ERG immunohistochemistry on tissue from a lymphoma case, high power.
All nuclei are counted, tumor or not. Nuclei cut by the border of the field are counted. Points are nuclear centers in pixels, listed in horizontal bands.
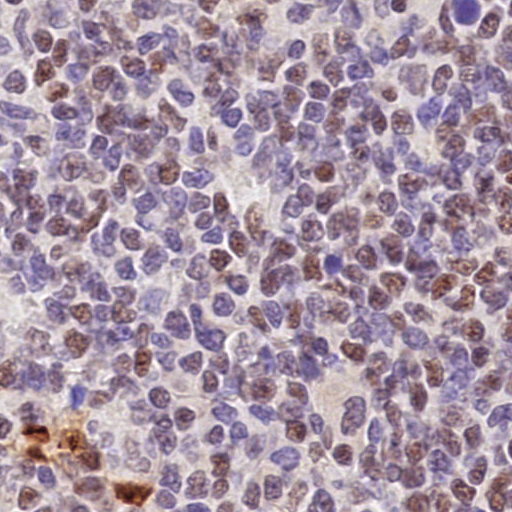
Positive:
(13, 1), (22, 30), (41, 39), (58, 19), (60, 52), (86, 4), (91, 27), (100, 47), (120, 38), (145, 8)
(157, 61), (205, 51), (206, 27), (207, 4), (231, 41), (253, 27), (300, 12), (321, 45), (342, 40), (350, 15)
(381, 7), (398, 5), (400, 47), (446, 17), (446, 43), (464, 55), (488, 26), (504, 56), (506, 34), (14, 81)
(43, 70), (55, 90), (63, 110), (102, 76), (109, 118), (118, 90), (132, 66), (138, 122), (147, 84), (172, 114)
(212, 84), (224, 101), (225, 65), (250, 102), (261, 119), (270, 67), (291, 97), (297, 73), (318, 89), (331, 124)
(334, 70), (340, 97), (378, 119), (389, 93), (401, 122), (413, 79), (441, 77), (469, 74), (484, 112), (507, 97)
(3, 181), (24, 177), (37, 144), (72, 164), (118, 191), (131, 176), (140, 143), (152, 172), (158, 129), (169, 172)
(171, 147), (212, 137), (261, 167), (267, 145), (284, 130), (324, 171), (354, 172), (362, 152), (409, 182), (443, 131)
(451, 180), (453, 146), (482, 179), (486, 133), (504, 160), (2, 215), (16, 218), (17, 196), (21, 242), (35, 206)
(55, 252), (58, 225), (76, 205), (93, 216), (130, 237), (175, 201), (198, 201), (204, 220), (219, 202), (228, 222)
(237, 243), (254, 222), (278, 252), (292, 206), (305, 193), (312, 229), (329, 197), (334, 225), (352, 225), (372, 220)
(386, 202), (392, 247), (402, 223), (426, 224), (457, 204), (501, 255), (502, 199), (504, 223), (64, 294), (75, 268)
(80, 312), (123, 292), (123, 313), (152, 258), (197, 266), (219, 259), (237, 282), (240, 318), (258, 318), (278, 279)
(293, 312), (312, 267), (314, 302), (335, 286), (339, 310), (353, 272), (357, 295), (366, 256), (378, 297), (393, 282)
(410, 260), (416, 310), (423, 284), (426, 268), (443, 284), (465, 266), (465, 296), (485, 272), (493, 297), (7, 372)
(33, 374), (37, 342), (56, 376), (60, 352), (75, 341), (121, 363), (122, 383), (142, 335), (142, 360), (191, 362)
(209, 380), (219, 362), (232, 383), (242, 346), (263, 362), (287, 362), (353, 350), (357, 327), (370, 377), (379, 361)
(399, 320), (433, 371), (471, 329), (479, 356), (492, 381), (507, 333), (5, 426), (31, 413), (36, 433), (71, 440)
(99, 397), (105, 438), (130, 445), (138, 410), (149, 446), (159, 397), (161, 420), (183, 418), (215, 434), (254, 444)
(263, 388), (289, 409), (295, 431), (297, 391), (326, 436), (353, 413), (381, 393), (391, 446), (393, 411), (415, 426)
(417, 395), (441, 434), (452, 416), (452, 447), (472, 434), (27, 497), (28, 467), (36, 453), (80, 508), (90, 459)
(90, 486), (131, 492), (138, 464), (165, 498), (189, 448), (196, 484), (219, 463), (219, 488), (225, 506), (251, 494)
(272, 487), (297, 491), (315, 451), (321, 501), (342, 453), (357, 492), (369, 462), (392, 472), (413, 476), (416, 449)
(417, 502), (439, 461), (443, 503), (462, 490), (474, 476), (480, 463), (497, 501), (499, 455), (500, 482)
72% of the counted nuclei are positive (239 positive).